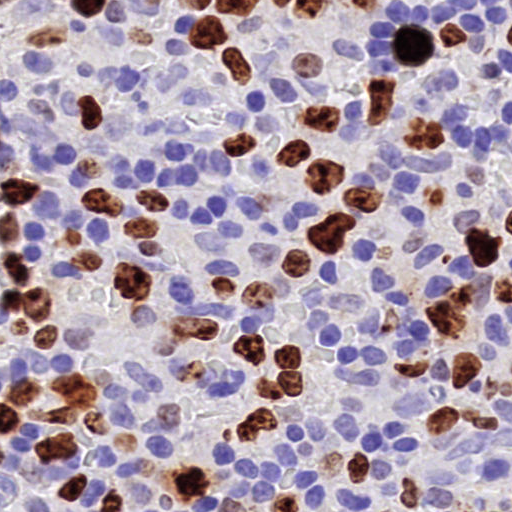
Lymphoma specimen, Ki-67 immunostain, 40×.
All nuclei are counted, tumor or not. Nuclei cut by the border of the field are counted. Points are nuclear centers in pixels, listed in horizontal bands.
Positive:
(46, 36) (86, 6) (114, 11) (140, 35) (197, 3) (206, 32) (235, 6) (280, 2) (307, 7) (365, 4)
(411, 45) (451, 35) (509, 36) (89, 112) (236, 64) (307, 64) (321, 116) (380, 101) (18, 191) (89, 167)
(237, 143) (293, 153) (323, 174) (415, 133) (433, 134) (475, 173) (8, 226) (72, 236) (100, 201) (141, 227)
(149, 247) (151, 199) (330, 231) (362, 199) (412, 244) (436, 196) (465, 218) (482, 246) (508, 222) (8, 302)
(16, 266) (36, 304) (86, 260) (131, 280) (222, 286) (256, 293) (296, 263) (445, 318) (461, 296) (481, 289)
(503, 289) (20, 327) (45, 337) (65, 381) (163, 344) (192, 370) (193, 328) (250, 347) (287, 356) (290, 382)
(389, 321) (412, 368) (464, 368) (7, 418) (23, 393) (54, 415) (56, 446) (80, 395) (96, 422) (124, 442)
(168, 415) (255, 423) (269, 390) (441, 420) (479, 419) (490, 388) (506, 389) (72, 488) (112, 502) (145, 467)
(164, 501) (190, 482) (230, 505) (285, 504) (331, 464) (357, 467) (407, 492)
Negative:
(36, 61) (77, 26) (113, 35) (143, 7) (175, 46) (181, 24) (250, 23) (263, 60) (281, 42) (346, 48)
(377, 48) (381, 30) (397, 12) (419, 14) (442, 12) (462, 3) (471, 22) (476, 42) (488, 1) (496, 15)
(504, 59) (4, 124) (7, 89) (38, 88) (41, 108) (53, 87) (68, 103) (84, 69) (107, 72) (115, 125)
(126, 78) (135, 95) (142, 106) (152, 126) (170, 75) (176, 127) (193, 95) (218, 78) (235, 118) (255, 100)
(265, 123) (282, 89) (310, 84) (352, 110) (381, 65) (397, 113) (421, 104) (440, 80) (454, 114) (489, 70)
(507, 113) (5, 153) (41, 160) (63, 154) (78, 178) (117, 163) (121, 180) (144, 169) (165, 178) (173, 149)
(186, 175) (200, 157) (219, 161) (259, 168) (348, 131) (361, 179) (378, 170) (390, 153) (405, 181) (428, 163)
(461, 135) (463, 189) (482, 137) (497, 132) (32, 251) (33, 230) (46, 205) (72, 218) (98, 230) (180, 208)
(200, 216) (209, 240) (215, 203) (229, 228) (249, 206) (263, 252) (268, 228) (289, 221) (303, 209) (363, 249)
(413, 214) (427, 255) (64, 269) (144, 315) (154, 265) (181, 292) (209, 310) (221, 267) (265, 312) (280, 285)
(313, 297) (316, 319) (327, 271) (345, 301) (380, 279) (396, 297) (437, 285) (462, 266) (508, 312) (16, 370)
(39, 362) (61, 363) (75, 338) (141, 376) (176, 366) (205, 378) (226, 383) (249, 323) (272, 334) (329, 335)
(346, 354) (358, 375) (369, 321) (373, 355) (404, 341) (418, 329) (439, 370) (486, 350) (496, 329) (20, 443)
(30, 430) (114, 390) (120, 415) (139, 396) (149, 426) (159, 445) (289, 412) (293, 432) (305, 447) (314, 427)
(346, 426) (350, 403) (370, 441) (391, 429) (405, 444) (411, 405) (437, 392) (468, 445) (475, 385) (502, 409)
(503, 437) (7, 489) (10, 461) (36, 505) (55, 474) (74, 463) (92, 492) (103, 456) (126, 467) (140, 493)
(204, 504) (222, 453) (239, 489) (257, 469) (262, 490) (285, 454) (287, 478) (304, 478) (314, 495) (352, 499)
(380, 470) (389, 488) (439, 497) (440, 476) (464, 465) (478, 502) (494, 468) (504, 503)
33% of the counted nuclei are positive (87 of 265).